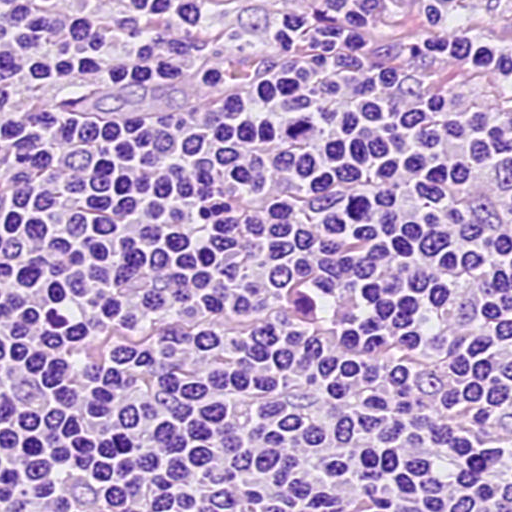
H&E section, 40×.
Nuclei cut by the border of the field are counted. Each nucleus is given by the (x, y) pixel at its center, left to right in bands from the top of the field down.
The field holds 328 nuclei.
Nuclei:
(2, 30) (19, 12) (28, 39) (37, 23) (55, 26) (79, 28) (96, 40) (128, 25) (139, 3) (144, 52)
(159, 5) (177, 46) (188, 13) (253, 18) (283, 39) (293, 20) (313, 41) (318, 59) (322, 15) (327, 44)
(330, 30) (335, 3) (346, 59) (353, 40) (355, 18) (365, 4) (385, 53) (415, 50) (432, 13) (435, 43)
(459, 47) (482, 57) (2, 96) (7, 65) (39, 70) (42, 118) (64, 67) (88, 65) (109, 102) (117, 72)
(132, 91) (133, 123) (140, 73) (166, 120) (167, 69) (173, 98) (180, 123) (211, 77) (232, 106) (264, 66)
(266, 90) (287, 85) (288, 66) (299, 102) (302, 73) (327, 113) (332, 87) (348, 122) (364, 86) (371, 111)
(388, 77) (409, 84) (412, 117) (435, 101) (478, 120) (504, 64) (11, 129) (20, 176) (27, 141) (41, 158)
(69, 129) (74, 183) (78, 158) (88, 131) (99, 183) (103, 167) (110, 130) (121, 184) (124, 150) (142, 184)
(143, 138) (148, 158) (162, 141) (162, 185) (175, 169) (184, 186) (191, 144) (203, 164) (204, 177) (223, 131)
(225, 155) (240, 174) (246, 130) (255, 162) (258, 182) (265, 130) (282, 161) (297, 128) (304, 164) (321, 181)
(335, 150) (347, 172) (358, 151) (377, 146) (387, 168) (396, 139) (413, 162) (428, 138) (429, 191) (436, 174)
(454, 128) (458, 172) (479, 150) (498, 140) (504, 173) (11, 247) (12, 221) (22, 193) (36, 228) (43, 200)
(59, 244) (76, 224) (98, 201) (98, 250) (103, 225) (124, 205) (126, 242) (150, 234) (155, 209) (176, 241)
(177, 214) (203, 212) (205, 192) (216, 208) (221, 241) (225, 206) (225, 224) (253, 225) (279, 210) (280, 229)
(280, 249) (302, 238) (325, 200) (329, 247) (333, 223) (357, 207) (364, 232) (377, 252) (384, 197) (388, 221)
(401, 245) (411, 231) (430, 219) (433, 242) (455, 215) (470, 231) (485, 211) (503, 244) (4, 309) (5, 268)
(15, 299) (28, 275) (30, 315) (55, 318) (56, 267) (56, 291) (76, 257) (76, 281) (99, 273) (111, 306)
(124, 273) (134, 257) (152, 299) (157, 258) (158, 283) (178, 280) (180, 295) (186, 260) (189, 311) (199, 280)
(206, 256) (211, 303) (220, 291) (229, 271) (241, 304) (250, 288) (280, 275) (302, 267) (303, 304) (323, 282)
(329, 267) (345, 263) (364, 268) (370, 291) (384, 308) (405, 311) (418, 281) (438, 294) (448, 260) (465, 311)
(470, 259) (490, 309) (499, 281) (1, 349) (18, 351) (19, 330) (36, 361) (50, 338) (53, 373) (77, 331)
(91, 372) (111, 376) (122, 354) (128, 320) (142, 358) (167, 350) (168, 335) (206, 340) (218, 378) (239, 379)
(257, 351) (264, 335) (264, 382) (282, 358) (293, 337) (312, 347) (327, 365) (349, 338) (349, 368) (367, 326)
(370, 373) (372, 342) (398, 374) (409, 339) (428, 383) (454, 346) (459, 364) (478, 344) (481, 369) (504, 329)
(508, 370) (5, 408) (8, 438) (29, 392) (29, 420) (31, 445) (54, 417) (65, 395) (70, 427) (82, 444)
(97, 408) (101, 395) (121, 441) (128, 415) (148, 410) (164, 431) (171, 397) (175, 444) (193, 390) (198, 429)
(213, 412) (224, 429) (233, 442) (257, 430) (270, 409) (273, 437) (289, 422) (302, 399) (313, 434) (335, 390)
(343, 429) (368, 422) (374, 402) (390, 431) (403, 406) (414, 437) (418, 421) (441, 433) (450, 397) (460, 445)
(472, 391) (480, 416) (497, 394) (5, 493) (8, 475) (15, 505) (38, 468) (44, 488) (60, 453) (62, 504)
(83, 460) (84, 494) (102, 470) (106, 449) (114, 495) (124, 467) (133, 484) (147, 461) (161, 482) (162, 501)
(176, 469) (185, 500) (199, 455) (207, 509) (221, 498) (242, 460) (253, 496) (266, 459) (275, 509) (288, 462)
(299, 488) (324, 499) (337, 467) (369, 457) (369, 488) (370, 474) (380, 501) (389, 460) (404, 482) (418, 466)
(430, 484) (432, 502) (463, 504) (467, 478) (475, 462) (484, 491) (492, 453) (507, 492)